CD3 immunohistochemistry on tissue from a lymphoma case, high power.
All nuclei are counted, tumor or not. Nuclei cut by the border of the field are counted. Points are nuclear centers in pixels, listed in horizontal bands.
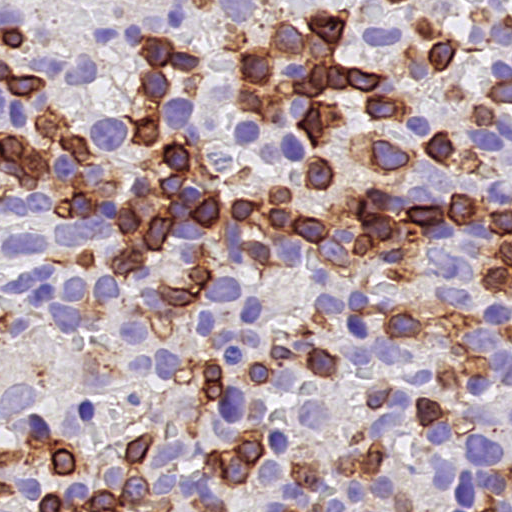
39% of the counted nuclei are positive (73 of 188).
Positive:
(12, 38) (157, 52) (183, 60) (288, 38) (316, 49) (328, 29) (440, 54) (3, 70) (23, 85) (51, 124)
(153, 82) (248, 100) (254, 67) (312, 81) (312, 124) (336, 78) (362, 79) (380, 107) (482, 115) (502, 92)
(11, 148) (11, 168) (28, 182) (75, 147) (148, 130) (172, 183) (176, 156) (319, 173) (439, 146) (64, 208)
(79, 202) (127, 221) (157, 231) (178, 209) (190, 193) (205, 211) (242, 208) (255, 249) (279, 217) (281, 194)
(309, 228) (333, 250) (355, 204) (362, 244) (378, 198) (378, 226) (392, 255) (426, 215) (461, 208) (504, 219)
(507, 249) (128, 261) (175, 295) (199, 274) (494, 278) (212, 371) (258, 372) (279, 352) (321, 361) (403, 325)
(137, 447) (214, 391) (377, 397) (428, 411) (50, 503) (63, 461) (104, 501) (135, 487) (215, 463) (236, 470)
(250, 449) (306, 474) (371, 461)
Negative:
(10, 15) (104, 34) (132, 35) (176, 15) (237, 8) (381, 35) (475, 35) (500, 35) (17, 113) (40, 100)
(46, 65) (80, 71) (177, 112) (293, 70) (298, 106) (386, 86) (417, 68) (418, 125) (500, 69) (505, 125)
(63, 168) (93, 173) (108, 133) (140, 186) (192, 133) (219, 159) (245, 132) (269, 153) (291, 146) (388, 154)
(433, 175) (484, 139) (16, 206) (23, 244) (39, 202) (67, 236) (93, 226) (107, 209) (187, 230) (187, 252)
(233, 241) (288, 249) (343, 235) (397, 204) (419, 194) (442, 232) (479, 231) (499, 192) (19, 283) (40, 295)
(42, 271) (63, 316) (74, 288) (104, 286) (140, 274) (152, 299) (223, 289) (250, 309) (319, 275) (328, 304)
(357, 301) (450, 263) (457, 297) (495, 313) (17, 326) (133, 331) (139, 362) (165, 363) (205, 323) (221, 337)
(232, 354) (249, 337) (283, 379) (302, 344) (355, 354) (357, 325) (384, 349) (419, 377) (479, 340) (498, 358)
(15, 399) (19, 425) (38, 426) (85, 409) (133, 399) (170, 430) (225, 432) (231, 404) (257, 411) (278, 442)
(307, 388) (313, 413) (381, 423) (400, 398) (438, 433) (476, 384) (28, 487) (76, 490) (112, 476) (164, 483)
(168, 453) (186, 485) (207, 494) (268, 471) (290, 491) (304, 501) (319, 485) (334, 505) (355, 489) (381, 487)
(442, 472) (464, 490) (480, 477) (482, 450) (495, 483)